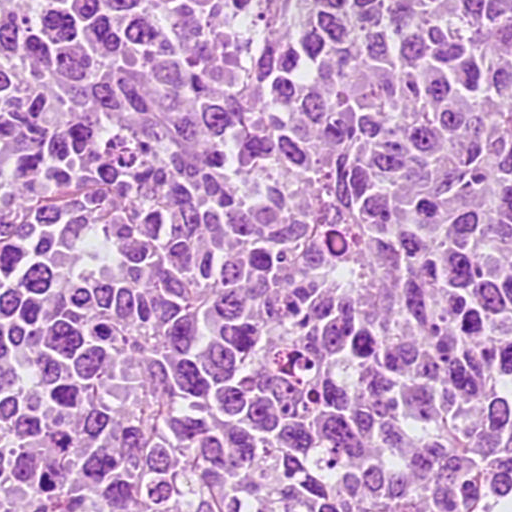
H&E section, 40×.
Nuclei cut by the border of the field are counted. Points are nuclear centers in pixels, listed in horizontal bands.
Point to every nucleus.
(7, 35); (11, 15); (39, 49); (59, 26); (73, 60); (84, 8); (100, 26); (111, 41); (120, 3); (139, 31)
(184, 9); (186, 29); (192, 59); (224, 38); (231, 57); (240, 3); (264, 63); (289, 59); (312, 45); (330, 25)
(336, 3); (361, 1); (372, 13); (375, 45); (399, 14); (412, 46); (435, 35); (450, 52); (474, 5); (493, 9)
(504, 32); (3, 80); (6, 127); (14, 102); (27, 123); (36, 105); (80, 95); (104, 94); (131, 94); (166, 71)
(184, 127); (197, 82); (215, 119); (235, 108); (276, 121); (282, 86); (312, 105); (325, 69); (341, 97); (367, 126)
(413, 87); (438, 88); (451, 118); (470, 73); (475, 124); (500, 79); (26, 142); (27, 162); (30, 184); (58, 146)
(61, 176); (79, 136); (85, 181); (95, 156); (106, 172); (115, 141); (122, 187); (126, 157); (144, 147); (146, 189)
(152, 129); (160, 175); (176, 160); (191, 169); (209, 184); (214, 158); (255, 150); (290, 150); (339, 131); (342, 181)
(358, 180); (389, 157); (423, 138); (451, 179); (473, 151); (478, 177); (497, 146); (506, 162); (6, 229); (8, 198)
(25, 229); (42, 246); (47, 212); (72, 230); (73, 206); (96, 195); (107, 208); (125, 231); (134, 251); (152, 222)
(179, 193); (179, 248); (189, 216); (210, 220); (224, 199); (241, 225); (266, 215); (275, 196); (289, 232); (313, 255)
(328, 213); (336, 243); (356, 238); (377, 205); (388, 253); (409, 243); (425, 207); (466, 222); (504, 228); (507, 196)
(8, 301); (9, 257); (29, 310); (37, 277); (57, 258); (57, 297); (71, 315); (81, 296); (103, 294); (124, 303)
(134, 273); (142, 307); (169, 310); (171, 283); (205, 264); (228, 305); (229, 272); (259, 258); (268, 305); (280, 256)
(292, 307); (300, 292); (323, 307); (414, 301); (429, 267); (442, 317); (456, 303); (460, 269); (477, 268); (490, 296)
(507, 287); (1, 345); (6, 376); (15, 334); (33, 336); (51, 371); (63, 338); (88, 361); (102, 330); (136, 346)
(156, 369); (181, 334); (189, 377); (218, 362); (239, 335); (248, 382); (265, 379); (291, 362); (303, 321); (305, 364)
(312, 333); (314, 351); (338, 327); (363, 343); (390, 361); (407, 353); (430, 369); (434, 329); (444, 357); (445, 343)
(462, 377); (470, 320); (473, 362); (487, 354); (506, 359); (8, 408); (28, 426); (33, 402); (58, 419); (61, 439)
(65, 394); (95, 422); (130, 437); (188, 426); (230, 399); (241, 442); (259, 408); (269, 422); (284, 388); (287, 407)
(294, 435); (312, 395); (334, 395); (342, 436); (362, 420); (378, 384); (384, 406); (390, 433); (420, 397); (430, 413)
(448, 395); (486, 442); (498, 413); (509, 444); (1, 462); (24, 465); (41, 508); (45, 482); (75, 502); (98, 463)
(117, 492); (158, 459); (159, 491); (204, 507); (211, 477); (212, 451); (234, 504); (289, 491); (291, 466); (313, 486)
(326, 508); (350, 483); (373, 478); (396, 485); (421, 462); (436, 449); (443, 499); (445, 476); (454, 462); (469, 493)
(501, 463); (501, 483)
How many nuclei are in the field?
The field holds 242 nuclei.